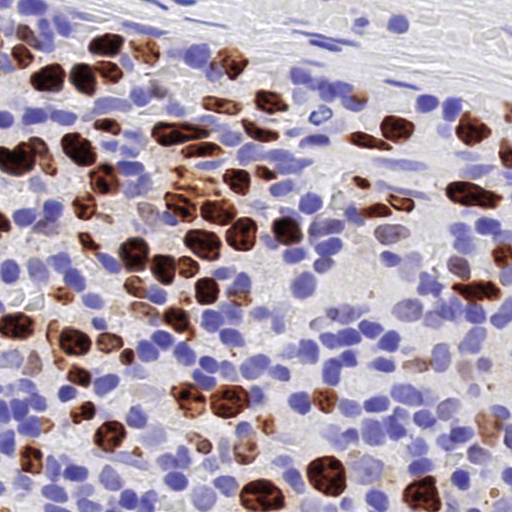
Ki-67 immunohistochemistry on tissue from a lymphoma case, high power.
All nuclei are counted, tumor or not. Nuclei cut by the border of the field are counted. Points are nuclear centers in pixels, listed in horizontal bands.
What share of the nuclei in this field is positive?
31% (76 positive).
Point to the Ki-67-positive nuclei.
(21, 55); (26, 35); (105, 44); (144, 49); (230, 61); (48, 78); (83, 78); (106, 125); (107, 69); (220, 104)
(268, 101); (359, 94); (507, 111); (16, 159); (39, 144); (47, 163); (78, 149); (103, 180); (176, 133); (194, 182)
(202, 149); (236, 179); (257, 131); (262, 172); (360, 182); (367, 140); (396, 128); (471, 129); (505, 151); (3, 223)
(84, 206); (87, 240); (133, 253); (146, 211); (180, 205); (203, 242); (217, 211); (243, 233); (286, 230); (375, 210)
(389, 232); (399, 202); (470, 194); (502, 255); (60, 294); (134, 286); (144, 308); (162, 268); (176, 319); (187, 265)
(206, 291); (240, 297); (458, 267); (477, 290); (15, 325); (31, 364); (54, 344); (74, 341); (78, 375); (109, 342)
(126, 355); (416, 364); (46, 424); (81, 412); (109, 436); (188, 400); (203, 446); (228, 401); (265, 422); (324, 399)
(487, 428); (30, 457); (245, 449); (260, 496); (326, 474); (422, 494)